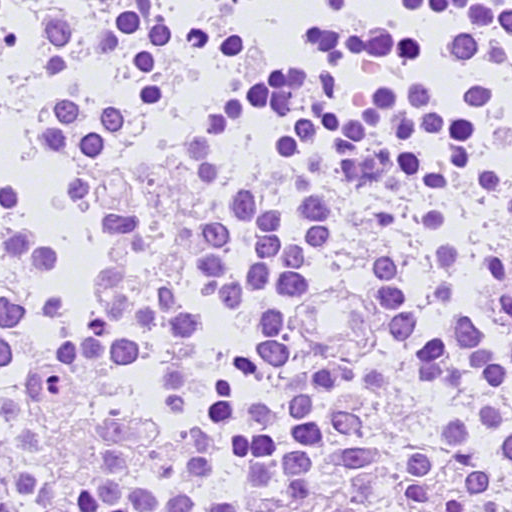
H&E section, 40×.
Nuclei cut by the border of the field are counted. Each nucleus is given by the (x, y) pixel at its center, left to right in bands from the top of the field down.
Nuclei:
(9, 38); (57, 31); (107, 41); (128, 22); (142, 4); (143, 60); (158, 34); (196, 36); (231, 45); (313, 34)
(327, 40); (333, 56); (335, 3); (354, 44); (378, 44); (407, 47); (411, 3); (437, 3); (458, 2); (463, 45)
(479, 14); (496, 54); (505, 19); (54, 64); (65, 110); (111, 118); (150, 93); (215, 123); (232, 107); (257, 94)
(276, 79); (279, 101); (294, 76); (316, 108); (326, 82); (328, 120); (358, 99); (370, 66); (370, 115); (383, 97)
(417, 94); (431, 121); (476, 95); (53, 138); (77, 188); (90, 144); (197, 147); (206, 171); (285, 145); (303, 128)
(342, 145); (348, 167); (352, 129); (382, 155); (402, 130); (407, 162); (433, 179); (458, 155); (460, 128); (487, 179)
(7, 196); (16, 243); (118, 222); (215, 233); (243, 204); (267, 245); (268, 220); (292, 255); (313, 208); (316, 235)
(384, 218); (432, 218); (445, 254); (9, 313); (43, 257); (51, 305); (108, 278); (116, 306); (144, 315); (164, 298)
(209, 287); (210, 264); (230, 293); (257, 275); (290, 283); (383, 267); (389, 296); (495, 267); (506, 303); (4, 352)
(52, 379); (65, 351); (90, 347); (96, 325); (123, 350); (174, 379); (183, 324); (243, 364); (271, 321); (272, 352)
(322, 379); (373, 377); (401, 324); (428, 371); (430, 350); (465, 332); (479, 357); (493, 374); (8, 407); (33, 384)
(52, 388); (112, 431); (174, 402); (199, 439); (219, 410); (221, 387); (239, 444); (260, 413); (261, 444); (299, 405)
(306, 432); (345, 421); (454, 431); (489, 415); (507, 446); (25, 482); (86, 501); (108, 491); (112, 460); (141, 498)
(178, 503); (197, 465); (221, 507); (258, 473); (295, 462); (297, 487); (355, 456); (415, 492); (417, 464); (453, 506)
(461, 458); (476, 481); (489, 506)
The field holds 143 nuclei.